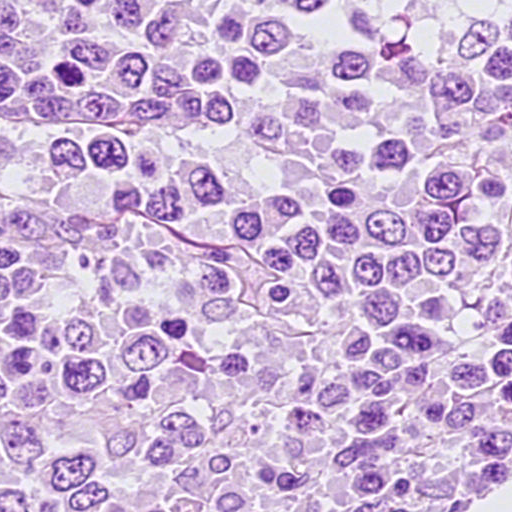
Tissue section, hematoxylin and eosin, high power.
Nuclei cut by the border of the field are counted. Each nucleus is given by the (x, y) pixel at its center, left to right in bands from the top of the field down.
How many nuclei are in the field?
The field holds 139 nuclei.
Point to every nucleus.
(7, 16); (7, 43); (26, 59); (72, 19); (86, 1); (88, 52); (125, 12); (161, 28); (230, 28); (270, 36)
(307, 4); (360, 21); (393, 49); (477, 39); (499, 63); (5, 82); (32, 88); (53, 105); (68, 72); (98, 105)
(132, 68); (148, 108); (167, 80); (191, 106); (206, 70); (218, 109); (245, 69); (269, 127); (301, 82); (307, 112)
(350, 65); (355, 100); (412, 68); (450, 86); (485, 100); (504, 91); (6, 148); (67, 153); (108, 153); (146, 165)
(204, 185); (347, 159); (391, 153); (443, 185); (448, 129); (492, 131); (492, 187); (29, 224); (67, 231); (79, 220)
(106, 230); (126, 198); (164, 204); (216, 254); (247, 225); (285, 205); (306, 242); (341, 196); (342, 228); (386, 227)
(437, 226); (468, 234); (482, 251); (488, 235); (3, 287); (7, 256); (22, 278); (83, 260); (124, 274); (136, 316)
(155, 258); (214, 277); (218, 308); (278, 258); (278, 292); (326, 278); (367, 270); (381, 306); (404, 266); (434, 307)
(438, 260); (494, 309); (18, 361); (23, 323); (45, 367); (49, 339); (78, 332); (83, 374); (144, 353); (173, 327)
(192, 361); (233, 363); (267, 378); (305, 381); (359, 346); (369, 378); (387, 358); (402, 338); (417, 374); (422, 342)
(468, 375); (503, 362); (507, 334); (2, 388); (20, 442); (32, 393); (121, 442); (138, 389); (177, 421); (192, 437)
(221, 420); (293, 445); (302, 418); (333, 394); (372, 418); (382, 388); (387, 441); (435, 411); (459, 415); (477, 430)
(497, 442); (506, 390); (12, 500); (71, 472); (88, 495); (159, 451); (186, 505); (188, 478); (219, 462); (229, 502)
(267, 474); (285, 480); (345, 456); (364, 508); (370, 482); (401, 486); (435, 487); (457, 506); (494, 472)